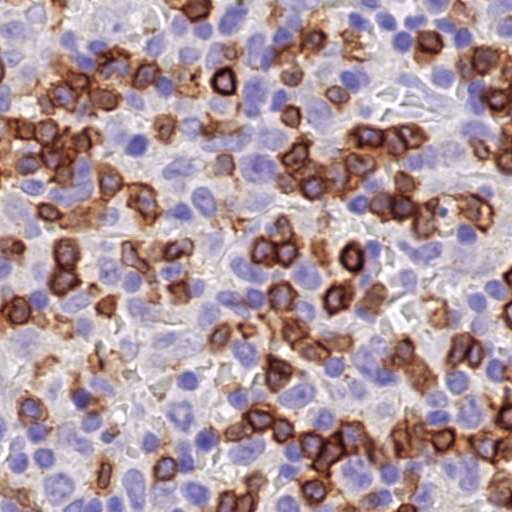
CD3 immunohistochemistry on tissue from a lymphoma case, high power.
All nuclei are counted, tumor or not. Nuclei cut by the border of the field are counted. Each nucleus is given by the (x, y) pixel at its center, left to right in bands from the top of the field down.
Positive:
(196, 8) (312, 40) (429, 40) (485, 58) (1, 69) (45, 104) (63, 96) (76, 79) (102, 99) (114, 68)
(144, 76) (164, 126) (223, 81) (291, 76) (291, 116) (336, 93) (465, 66) (495, 98) (23, 128) (27, 165)
(45, 131) (51, 158) (62, 174) (82, 142) (110, 183) (223, 165) (296, 156) (314, 186) (336, 173) (359, 162)
(368, 136) (393, 143) (403, 181) (411, 136) (479, 148) (505, 160) (507, 129) (48, 212) (67, 252) (145, 201)
(177, 249) (263, 250) (281, 229) (287, 253) (380, 202) (402, 207) (424, 221) (476, 210) (17, 311) (64, 281)
(107, 305) (132, 256) (178, 289) (281, 295) (334, 297) (351, 256) (374, 297) (508, 277) (508, 314) (221, 334)
(247, 328) (277, 374) (292, 329) (310, 348) (404, 348) (459, 347) (476, 354) (30, 408) (238, 430) (260, 418)
(283, 429) (311, 443) (352, 434) (401, 439) (443, 440) (485, 444) (506, 415) (104, 476) (164, 467) (226, 501)
(245, 503) (314, 488) (327, 456) (406, 507) (501, 487)
CD3-positive cells: 85 (42% of all counted)